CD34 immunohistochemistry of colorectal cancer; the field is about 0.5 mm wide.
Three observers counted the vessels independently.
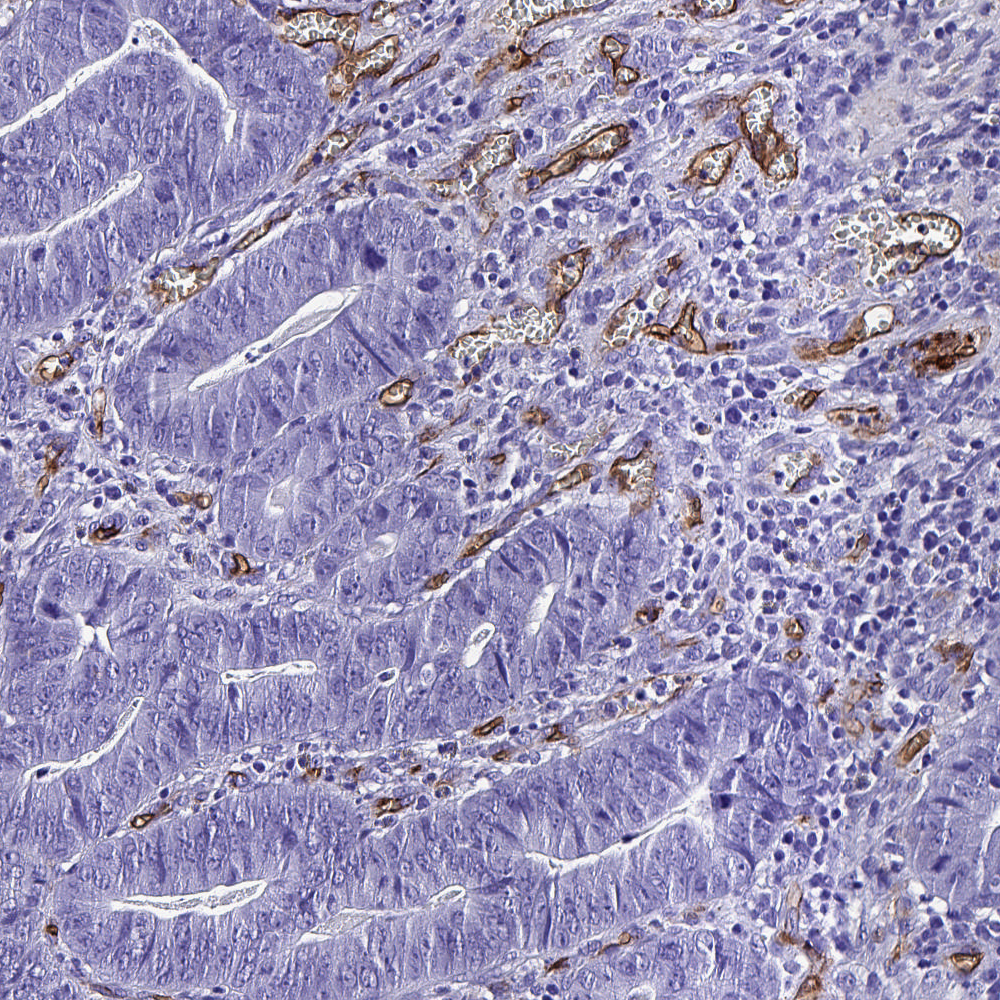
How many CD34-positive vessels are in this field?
About 53 (median of the three counts; range 39 to 67).
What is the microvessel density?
About 210 per mm².